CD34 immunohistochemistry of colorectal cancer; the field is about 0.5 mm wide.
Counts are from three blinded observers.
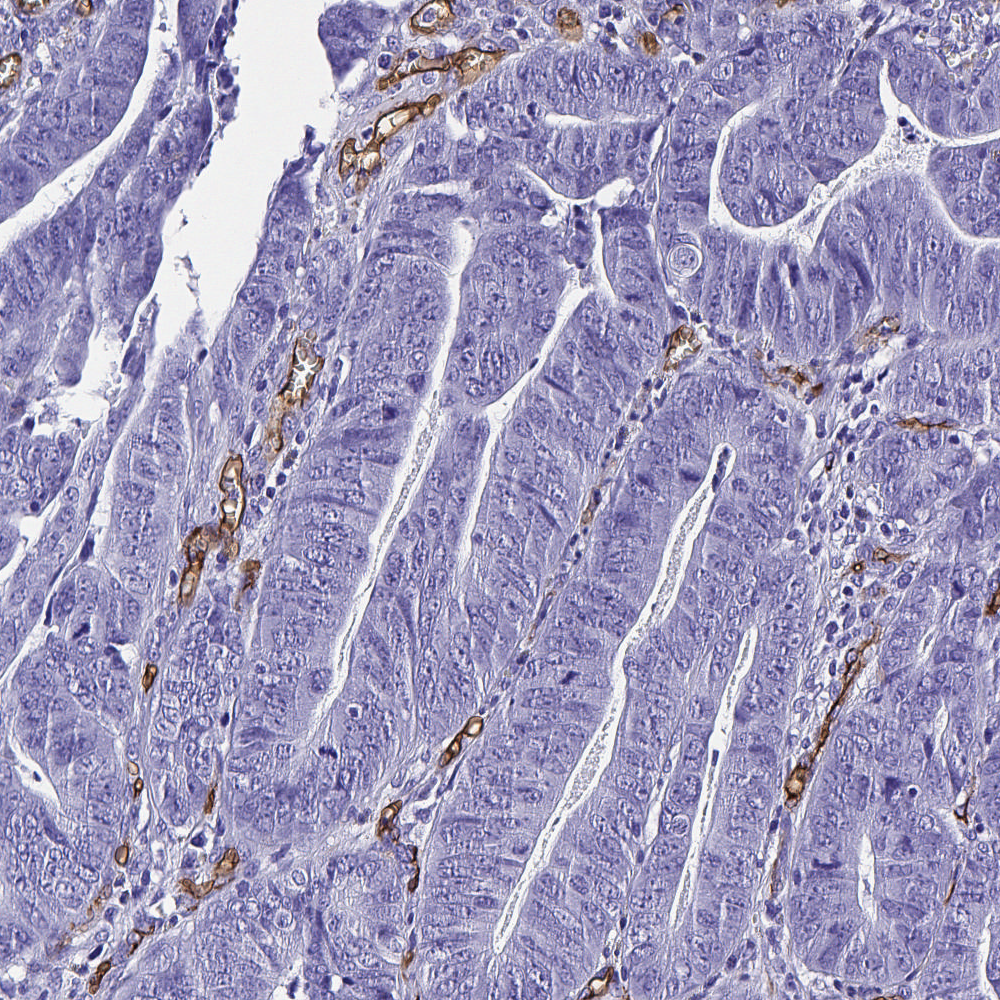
The field holds about 31 CD34-positive vessels, or roughly 120 per mm². The observers' counts ran from 18 to 34.